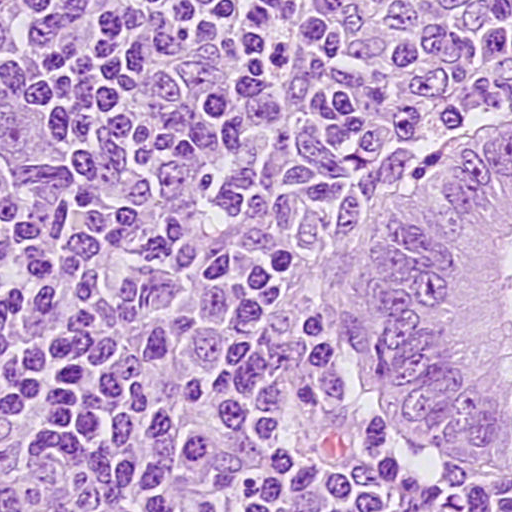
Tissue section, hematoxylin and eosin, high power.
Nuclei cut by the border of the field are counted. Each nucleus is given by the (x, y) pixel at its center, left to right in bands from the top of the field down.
The field holds 193 nuclei.
Nuclei:
(36, 35) (37, 4) (53, 61) (54, 22) (69, 50) (73, 9) (104, 48) (110, 23) (132, 17) (135, 57)
(156, 19) (169, 42) (184, 10) (205, 30) (209, 52) (223, 8) (229, 48) (252, 42) (258, 15) (278, 55)
(287, 9) (313, 28) (315, 63) (326, 5) (331, 44) (353, 22) (366, 48) (401, 15) (404, 54) (432, 38)
(452, 3) (469, 47) (475, 14) (495, 40) (500, 9) (12, 75) (37, 93) (58, 122) (62, 86) (81, 126)
(83, 94) (84, 64) (106, 98) (110, 68) (118, 126) (126, 82) (165, 86) (174, 119) (200, 76) (215, 104)
(250, 86) (255, 67) (267, 111) (297, 89) (318, 100) (327, 112) (342, 103) (347, 78) (430, 82) (451, 117)
(458, 73) (481, 84) (43, 179) (84, 164) (113, 154) (141, 134) (143, 155) (163, 141) (170, 180) (183, 148)
(202, 136) (206, 181) (231, 132) (241, 177) (298, 175) (317, 191) (319, 154) (343, 130) (357, 160) (366, 141)
(369, 182) (395, 165) (404, 129) (418, 172) (432, 158) (475, 166) (499, 152) (4, 247) (8, 211) (26, 230)
(58, 219) (82, 245) (83, 197) (95, 221) (115, 236) (125, 216) (139, 192) (162, 241) (229, 200) (256, 206)
(257, 239) (282, 211) (308, 227) (347, 215) (411, 237) (457, 197) (9, 305) (39, 267) (44, 299) (70, 265)
(84, 291) (84, 318) (105, 311) (126, 312) (128, 290) (159, 290) (185, 256) (213, 304) (217, 267) (238, 291)
(247, 311) (257, 277) (269, 294) (280, 260) (392, 262) (414, 300) (3, 343) (11, 370) (33, 359) (60, 347)
(69, 373) (81, 342) (102, 351) (127, 366) (155, 344) (183, 323) (207, 344) (222, 381) (237, 352) (244, 378)
(288, 350) (312, 325) (320, 354) (331, 383) (354, 332) (409, 368) (4, 427) (11, 404) (28, 387) (43, 441)
(60, 416) (61, 396) (69, 443) (86, 423) (91, 400) (109, 384) (121, 428) (137, 397) (159, 424) (192, 390)
(194, 447) (232, 414) (264, 426) (268, 398) (306, 395) (329, 444) (341, 446) (375, 431) (430, 395) (10, 456)
(32, 496) (80, 480) (89, 497) (98, 463) (151, 476) (155, 504) (165, 451) (206, 506) (223, 481) (224, 462)
(249, 482) (249, 492) (255, 507) (270, 489) (281, 461) (309, 501) (338, 485) (368, 501) (374, 472) (430, 494)
(454, 474) (477, 499) (504, 504)